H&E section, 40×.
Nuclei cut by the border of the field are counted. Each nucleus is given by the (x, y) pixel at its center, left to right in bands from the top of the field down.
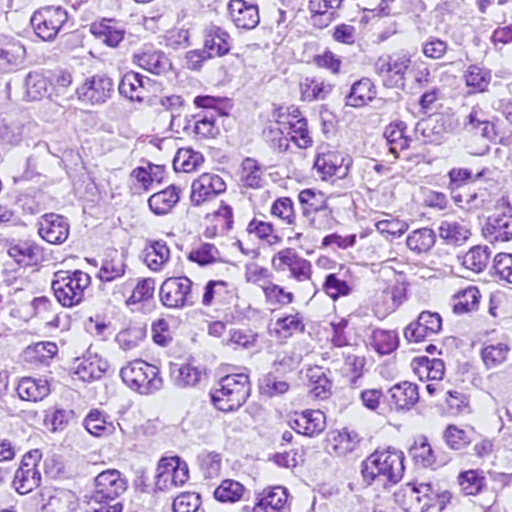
The field holds 111 nuclei.
Nuclei:
(11, 48); (48, 20); (108, 30); (142, 1); (152, 59); (176, 37); (210, 47); (243, 13); (323, 11); (327, 61)
(344, 33); (371, 12); (435, 48); (482, 4); (501, 34); (46, 82); (95, 89); (139, 86); (173, 102); (201, 124)
(213, 102); (314, 88); (327, 121); (361, 92); (392, 67); (422, 75); (428, 96); (432, 127); (477, 78); (139, 180)
(158, 171); (186, 159); (206, 188); (250, 173); (287, 129); (331, 165); (394, 129); (458, 174); (4, 212); (26, 252)
(53, 228); (156, 254); (164, 199); (201, 254); (219, 221); (259, 227); (283, 209); (312, 199); (340, 239); (391, 227)
(420, 239); (436, 199); (453, 232); (475, 193); (499, 221); (70, 286); (108, 271); (141, 291); (174, 291); (210, 290)
(255, 271); (276, 293); (296, 264); (336, 286); (400, 292); (465, 299); (477, 258); (503, 265); (45, 350); (91, 369)
(100, 323); (130, 337); (141, 375); (161, 332); (190, 373); (216, 328); (245, 339); (287, 325); (338, 332); (355, 367)
(384, 339); (415, 333); (427, 368); (430, 320); (494, 354); (32, 389); (56, 419); (98, 423); (230, 391); (272, 386)
(307, 421); (320, 387); (341, 440); (370, 397); (404, 395); (455, 400); (455, 438); (483, 447); (7, 450); (28, 471)
(111, 483); (171, 472); (186, 501); (209, 464); (229, 490); (259, 507); (277, 497); (280, 458); (383, 464); (421, 450)
(472, 481)